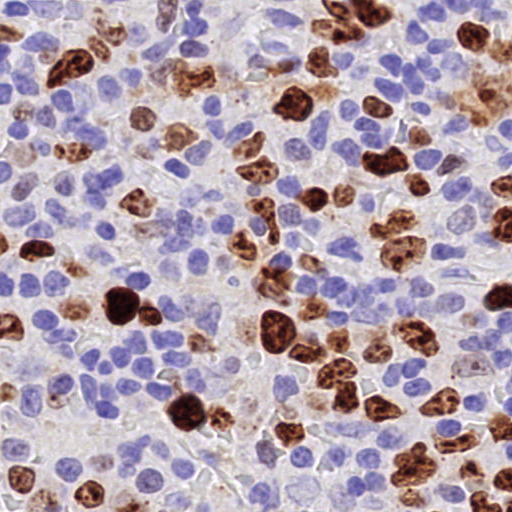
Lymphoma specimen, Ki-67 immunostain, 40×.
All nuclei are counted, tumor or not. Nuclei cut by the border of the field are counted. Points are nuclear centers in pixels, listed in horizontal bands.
Ki-67-positive nuclei: 86 (36% of all counted)
Positive:
(8, 33), (98, 20), (98, 48), (116, 34), (166, 13), (320, 62), (335, 9), (336, 31), (371, 12), (472, 36)
(501, 51), (22, 111), (69, 66), (142, 118), (160, 72), (192, 77), (294, 104), (324, 90), (376, 107), (486, 94)
(24, 154), (24, 185), (72, 151), (143, 151), (178, 136), (248, 146), (258, 170), (384, 161), (416, 183), (418, 135)
(449, 163), (502, 186), (2, 243), (35, 249), (137, 202), (151, 228), (242, 247), (266, 214), (314, 197), (342, 194)
(378, 230), (400, 219), (402, 252), (503, 224), (73, 268), (73, 308), (121, 304), (150, 313), (273, 293), (277, 276)
(309, 262), (313, 309), (474, 319), (499, 297), (10, 327), (197, 342), (246, 330), (276, 331), (305, 353), (334, 373)
(338, 340), (376, 353), (416, 334), (471, 365), (7, 391), (56, 401), (186, 411), (221, 418), (289, 432), (346, 397)
(380, 409), (441, 402), (456, 443), (500, 427), (20, 478), (45, 501), (89, 493), (100, 461), (130, 507), (266, 451)
(411, 498), (413, 465), (470, 468), (482, 503), (503, 479), (508, 504)